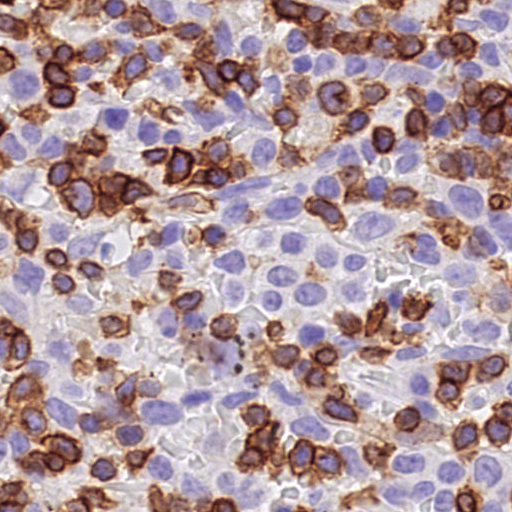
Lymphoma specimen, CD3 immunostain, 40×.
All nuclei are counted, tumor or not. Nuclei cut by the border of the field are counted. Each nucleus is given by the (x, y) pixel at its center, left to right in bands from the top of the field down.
Positive:
(5, 60) (7, 22) (46, 51) (52, 3) (63, 53) (92, 7) (93, 51) (114, 7) (139, 22) (187, 31)
(204, 49) (288, 8) (314, 13) (351, 41) (367, 15) (407, 46) (446, 47) (457, 5) (463, 43) (1, 126)
(55, 73) (61, 95) (134, 65) (209, 75) (228, 69) (247, 82) (282, 116) (331, 97) (357, 120) (372, 92)
(414, 95) (415, 121) (457, 115) (470, 91) (492, 120) (493, 95) (60, 173) (93, 142) (111, 183) (155, 154)
(178, 164) (217, 151) (217, 176) (238, 170) (290, 157) (348, 175) (382, 138) (467, 164) (27, 239) (80, 196)
(130, 195) (213, 235) (325, 209) (403, 194) (498, 201) (56, 257) (62, 282) (91, 269) (167, 279) (188, 299)
(374, 319) (414, 308) (2, 349) (20, 351) (111, 325) (223, 326) (273, 328) (284, 354) (301, 369) (315, 377)
(325, 355) (347, 322) (374, 354) (454, 373) (493, 364) (22, 389) (33, 420) (88, 423) (126, 389) (128, 434)
(255, 414) (265, 437) (339, 408) (407, 418) (447, 390) (463, 435) (496, 431) (504, 411) (9, 507) (11, 488)
(53, 461) (64, 448) (75, 505) (91, 495) (103, 470) (135, 457) (226, 505) (250, 457) (301, 456) (326, 460)
(374, 455) (466, 503)
CD3-positive cells: 102 (51% of all counted)